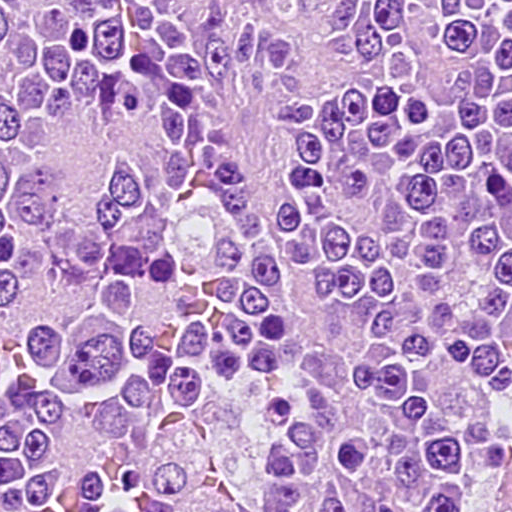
H&E section, 40×.
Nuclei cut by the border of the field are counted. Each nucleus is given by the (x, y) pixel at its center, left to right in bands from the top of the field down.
Nuclei:
(2, 24); (26, 51); (54, 25); (56, 61); (78, 40); (83, 7); (105, 2); (109, 38); (130, 17); (134, 41)
(140, 62); (144, 17); (169, 34); (212, 17); (216, 58); (245, 42); (278, 51); (342, 13); (343, 48); (368, 41)
(388, 12); (392, 38); (450, 6); (459, 34); (474, 2); (488, 37); (504, 53); (508, 20); (8, 121); (31, 91)
(58, 102); (84, 77); (108, 88); (129, 102); (171, 123); (179, 94); (183, 65); (257, 80); (289, 81); (299, 113)
(331, 120); (354, 107); (384, 100); (399, 65); (416, 111); (461, 84); (469, 114); (482, 82); (503, 112); (2, 179)
(31, 132); (123, 189); (175, 169); (193, 133); (200, 179); (207, 157); (217, 137); (227, 173); (304, 176); (308, 147)
(355, 180); (378, 132); (405, 145); (422, 191); (432, 160); (454, 183); (458, 152); (482, 142); (494, 182); (1, 219)
(5, 248); (30, 208); (88, 252); (106, 213); (227, 254); (234, 199); (248, 225); (287, 216); (298, 250); (313, 204)
(336, 243); (367, 248); (392, 215); (399, 247); (433, 228); (434, 254); (464, 209); (482, 238); (505, 196); (6, 286)
(24, 262); (74, 275); (116, 297); (125, 261); (159, 270); (187, 267); (188, 288); (197, 306); (209, 285); (215, 317)
(227, 289); (253, 301); (264, 269); (323, 281); (347, 283); (380, 281); (427, 282); (441, 314); (495, 301); (504, 267)
(9, 343); (19, 361); (26, 381); (44, 345); (95, 360); (141, 340); (157, 366); (167, 337); (192, 339); (226, 362)
(237, 327); (263, 360); (271, 327); (289, 351); (325, 367); (362, 376); (377, 352); (381, 324); (391, 382); (414, 346)
(458, 350); (479, 330); (484, 359); (501, 379); (7, 439); (19, 398); (34, 443); (47, 406); (88, 406); (110, 419)
(134, 390); (138, 436); (171, 418); (184, 385); (199, 429); (277, 409); (301, 435); (315, 397); (325, 417); (397, 443)
(414, 406); (431, 425); (477, 432); (9, 469); (11, 498); (35, 490); (47, 509); (68, 498); (88, 507); (91, 486)
(110, 468); (130, 479); (141, 499); (159, 507); (169, 478); (210, 480); (211, 465); (224, 491); (277, 461); (285, 492)
(307, 461); (332, 505); (349, 456); (406, 470); (440, 505); (443, 453); (494, 455)
The field holds 177 nuclei.